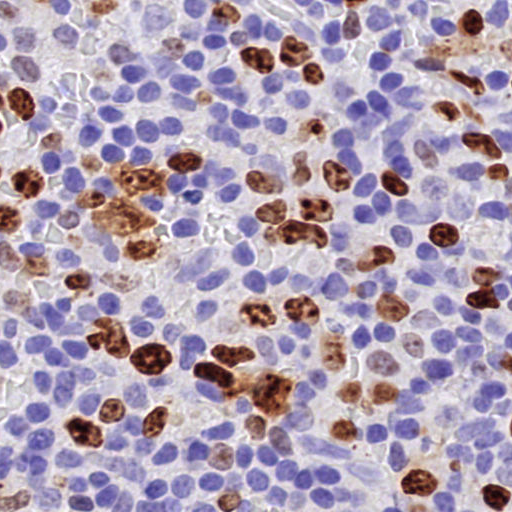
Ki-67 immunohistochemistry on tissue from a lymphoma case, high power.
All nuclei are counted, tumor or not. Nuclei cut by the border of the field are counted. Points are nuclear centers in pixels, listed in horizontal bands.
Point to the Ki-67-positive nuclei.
(8, 12) (23, 38) (103, 6) (120, 52) (172, 47) (225, 13) (258, 58) (293, 51) (351, 25) (354, 2)
(428, 63) (471, 21) (506, 48) (20, 102) (25, 68) (312, 73) (313, 125) (444, 110) (468, 80) (470, 110)
(26, 182) (51, 140) (90, 162) (139, 179) (183, 160) (263, 182) (299, 168) (335, 175) (392, 183) (425, 154)
(481, 143) (497, 171) (8, 218) (68, 219) (89, 199) (121, 217) (141, 248) (270, 235) (272, 210) (301, 232)
(316, 208) (442, 233) (7, 256) (15, 297) (37, 264) (77, 280) (119, 282) (257, 313) (301, 309) (345, 265)
(365, 289) (374, 257) (392, 307) (482, 298) (484, 276) (94, 341) (113, 336) (151, 358) (213, 373) (231, 354)
(332, 350) (382, 362) (412, 344) (507, 362) (83, 431) (111, 410) (153, 421) (255, 426) (272, 393) (280, 441)
(343, 430) (349, 391) (384, 391) (14, 500) (80, 502) (220, 456) (228, 501) (418, 482) (494, 496)
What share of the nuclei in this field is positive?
27% (79 positive).